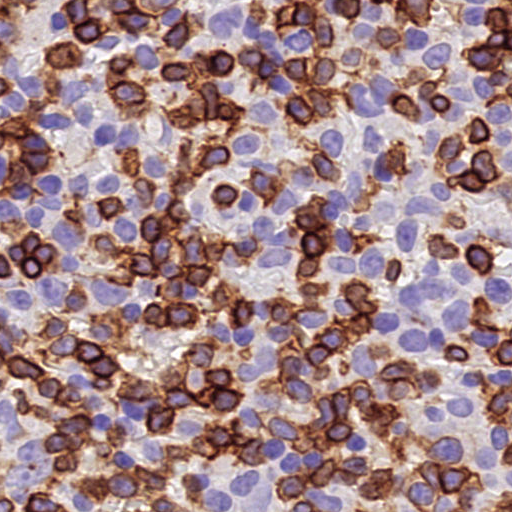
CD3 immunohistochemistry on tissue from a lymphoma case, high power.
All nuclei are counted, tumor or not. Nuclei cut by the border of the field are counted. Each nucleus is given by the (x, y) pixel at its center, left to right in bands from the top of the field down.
47% of the counted nuclei are positive (119 of 251).
Positive:
(61, 55), (76, 10), (86, 30), (120, 5), (135, 21), (152, 4), (170, 16), (176, 36), (221, 62), (249, 57)
(286, 15), (304, 15), (322, 31), (347, 7), (387, 37), (416, 6), (479, 58), (496, 19), (497, 39), (2, 86)
(118, 64), (128, 91), (174, 70), (196, 107), (210, 98), (225, 111), (266, 70), (296, 69), (299, 110), (318, 102)
(323, 72), (405, 107), (425, 89), (438, 102), (497, 78), (21, 191), (34, 141), (35, 160), (131, 162), (143, 191)
(182, 186), (213, 156), (450, 148), (466, 181), (478, 130), (484, 164), (16, 253), (30, 242), (43, 253), (109, 208)
(151, 228), (160, 250), (178, 213), (224, 194), (312, 244), (441, 248), (456, 221), (3, 267), (30, 267), (74, 300)
(141, 264), (152, 310), (169, 270), (173, 288), (178, 316), (198, 275), (242, 311), (281, 314), (307, 267), (310, 288)
(358, 297), (392, 269), (478, 258), (23, 367), (55, 326), (63, 345), (89, 351), (104, 367), (201, 353), (219, 377)
(293, 364), (317, 353), (331, 339), (392, 371), (426, 381), (455, 352), (505, 351), (21, 400), (49, 386), (55, 444)
(73, 425), (73, 442), (160, 419), (177, 398), (219, 436), (225, 400), (297, 389), (324, 413), (338, 432), (339, 403)
(361, 393), (398, 390), (498, 404), (5, 505), (41, 505), (65, 462), (102, 449), (121, 485), (150, 478), (163, 506)
(197, 481), (250, 451), (290, 489), (302, 507), (322, 473), (354, 465), (430, 474), (452, 479), (508, 454)
Negative:
(5, 30), (57, 20), (107, 42), (145, 56), (224, 21), (250, 29), (266, 40), (275, 58), (299, 40), (328, 5)
(351, 57), (362, 31), (369, 12), (414, 39), (436, 55), (474, 15), (476, 1), (2, 111), (10, 67), (13, 101)
(30, 86), (52, 120), (72, 92), (83, 113), (224, 86), (261, 112), (280, 85), (361, 102), (380, 88), (454, 112)
(459, 94), (482, 87), (497, 114), (1, 168), (50, 184), (78, 185), (104, 133), (108, 183), (126, 135), (153, 166)
(164, 133), (246, 143), (261, 183), (303, 176), (325, 168), (331, 141), (370, 139), (381, 168), (430, 141), (440, 191)
(455, 165), (504, 137), (506, 161), (8, 211), (34, 216), (50, 202), (66, 236), (91, 214), (103, 243), (125, 229)
(162, 201), (191, 252), (245, 201), (245, 247), (263, 227), (281, 239), (284, 201), (329, 212), (337, 198), (343, 239)
(362, 222), (405, 234), (420, 206), (19, 298), (51, 290), (68, 262), (107, 292), (130, 311), (189, 291), (230, 259)
(260, 309), (273, 257), (311, 318), (342, 263), (342, 307), (371, 262), (408, 295), (431, 267), (431, 287), (455, 316)
(461, 273), (496, 290), (5, 343), (77, 381), (101, 332), (220, 332), (243, 336), (248, 371), (279, 333), (362, 361)
(384, 321), (412, 340), (436, 338), (471, 378), (483, 338), (500, 377), (10, 420), (100, 422), (132, 411), (188, 427)
(249, 417), (281, 429), (355, 442), (397, 427), (434, 414), (459, 405), (498, 437), (27, 449), (27, 475), (82, 502)
(122, 459), (152, 450), (217, 500), (244, 482), (272, 449), (290, 462), (311, 459), (323, 501), (420, 493), (442, 505)
(446, 450), (485, 458)